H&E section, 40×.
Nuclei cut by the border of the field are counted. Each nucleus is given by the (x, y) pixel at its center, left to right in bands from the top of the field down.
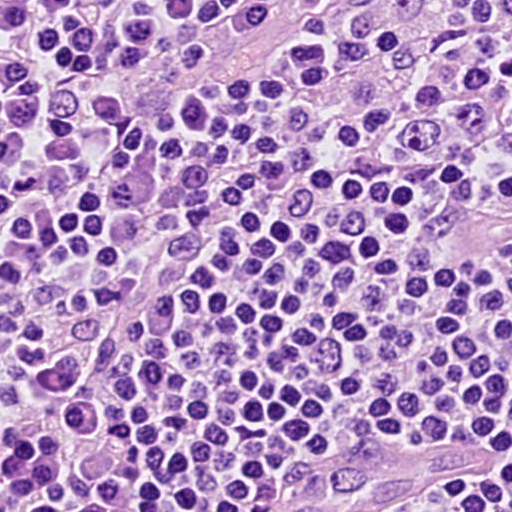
The field holds 257 nuclei.
Nuclei:
(14, 15) (47, 39) (54, 3) (63, 56) (69, 22) (81, 62) (82, 39) (89, 13) (110, 45) (129, 55)
(137, 30) (140, 8) (163, 44) (179, 7) (186, 32) (191, 54) (208, 10) (227, 2) (255, 14) (304, 52)
(314, 26) (352, 50) (357, 2) (361, 24) (386, 40) (402, 59) (445, 37) (452, 54) (455, 19) (460, 2)
(480, 10) (485, 45) (14, 71) (20, 111) (25, 88) (60, 127) (62, 103) (106, 109) (165, 122) (191, 113)
(209, 91) (217, 127) (238, 88) (240, 107) (269, 88) (298, 119) (311, 75) (363, 93) (375, 118) (426, 95)
(445, 74) (471, 117) (474, 78) (506, 68) (2, 148) (23, 184) (62, 149) (120, 159) (131, 138) (170, 148)
(193, 176) (199, 149) (219, 154) (240, 132) (245, 180) (266, 145) (270, 168) (300, 159) (320, 178) (348, 135)
(351, 189) (369, 167) (379, 191) (418, 175) (419, 134) (450, 174) (464, 188) (505, 143) (506, 185) (2, 203)
(21, 227) (48, 235) (58, 254) (67, 221) (77, 245) (89, 201) (92, 224) (105, 255) (121, 195) (167, 222)
(170, 196) (184, 246) (195, 197) (195, 216) (227, 241) (231, 195) (249, 221) (262, 247) (279, 231) (297, 247)
(301, 201) (309, 232) (331, 217) (334, 251) (352, 223) (367, 247) (396, 222) (401, 195) (439, 224) (505, 250)
(9, 272) (47, 293) (78, 302) (105, 295) (164, 305) (171, 273) (190, 300) (201, 276) (217, 302) (221, 262)
(244, 313) (252, 265) (267, 299) (273, 273) (290, 304) (300, 285) (310, 267) (329, 299) (342, 278) (374, 297)
(386, 266) (406, 306) (416, 286) (418, 259) (444, 276) (457, 305) (461, 288) (465, 267) (482, 277) (491, 299)
(509, 282) (7, 324) (16, 371) (29, 354) (32, 330) (47, 379) (66, 371) (86, 329) (106, 349) (122, 365)
(135, 330) (153, 372) (155, 348) (175, 380) (181, 338) (190, 358) (221, 377) (223, 348) (226, 325) (248, 380)
(250, 335) (251, 351) (270, 322) (275, 359) (288, 352) (300, 371) (302, 336) (316, 321) (327, 354) (342, 320)
(355, 332) (362, 353) (372, 320) (386, 332) (386, 351) (386, 383) (403, 338) (422, 366) (438, 356) (445, 324)
(453, 372) (462, 347) (479, 365) (494, 383) (503, 328) (9, 395) (9, 436) (47, 445) (74, 417) (115, 412)
(120, 430) (124, 388) (138, 415) (146, 434) (173, 401) (174, 421) (196, 409) (197, 391) (215, 434) (225, 416)
(230, 396) (249, 432) (252, 410) (266, 389) (275, 410) (278, 442) (289, 394) (295, 428) (311, 408) (316, 443)
(323, 391) (349, 385) (358, 426) (379, 406) (388, 425) (408, 403) (415, 437) (432, 384) (433, 427) (444, 403)
(458, 434) (471, 394) (482, 425) (492, 403) (500, 440) (10, 465) (21, 487) (23, 449) (40, 474) (44, 509)
(54, 490) (78, 485) (92, 508) (95, 466) (108, 489) (132, 453) (147, 506) (148, 491) (153, 456) (176, 462)
(185, 497) (200, 450) (204, 480) (223, 460) (226, 506) (236, 488) (252, 448) (252, 468) (266, 489) (273, 459)
(295, 472) (347, 478) (390, 489) (454, 486) (473, 504) (490, 490) (506, 471)